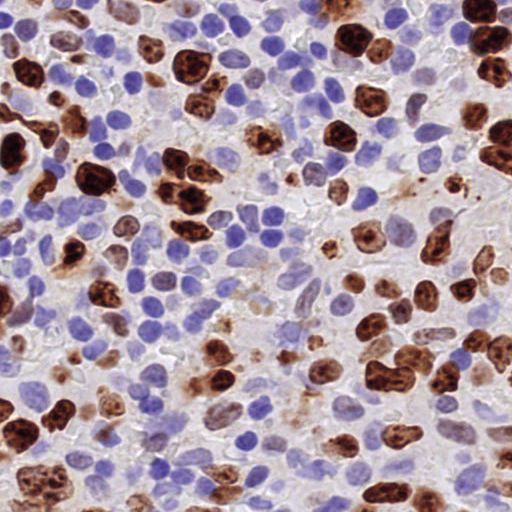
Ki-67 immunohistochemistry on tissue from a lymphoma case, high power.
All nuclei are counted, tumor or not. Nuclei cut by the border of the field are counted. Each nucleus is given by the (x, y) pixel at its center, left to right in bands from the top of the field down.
45% of the counted nuclei are positive (103 positive).
Positive:
(9, 45) (67, 41) (75, 18) (76, 58) (123, 11) (151, 49) (187, 7) (336, 7) (352, 39) (379, 50)
(479, 10) (489, 39) (29, 73) (31, 125) (57, 99) (74, 122) (154, 80) (191, 66) (199, 106) (214, 85)
(254, 78) (370, 100) (414, 106) (474, 115) (494, 71) (12, 151) (43, 187) (61, 150) (94, 179) (168, 191)
(175, 161) (202, 171) (262, 138) (313, 173) (338, 190) (340, 135) (454, 183) (497, 158) (501, 133) (10, 228)
(73, 252) (115, 255) (126, 227) (191, 231) (192, 199) (219, 219) (330, 249) (369, 237) (437, 244) (4, 299)
(21, 312) (99, 270) (104, 293) (164, 281) (354, 283) (386, 288) (400, 311) (426, 296) (483, 266) (499, 276)
(17, 343) (60, 373) (75, 357) (108, 359) (115, 323) (218, 353) (222, 380) (286, 357) (314, 341) (324, 370)
(370, 326) (376, 348) (387, 377) (415, 358) (433, 335) (446, 378) (476, 341) (481, 373) (500, 351) (4, 410)
(20, 434) (59, 415) (104, 433) (112, 404) (155, 442) (222, 414) (274, 444) (344, 445) (400, 435) (456, 431)
(500, 434) (29, 506) (43, 482) (93, 509) (138, 503) (202, 509) (221, 473) (225, 493) (364, 508) (387, 492)
(427, 500) (499, 486) (505, 458)